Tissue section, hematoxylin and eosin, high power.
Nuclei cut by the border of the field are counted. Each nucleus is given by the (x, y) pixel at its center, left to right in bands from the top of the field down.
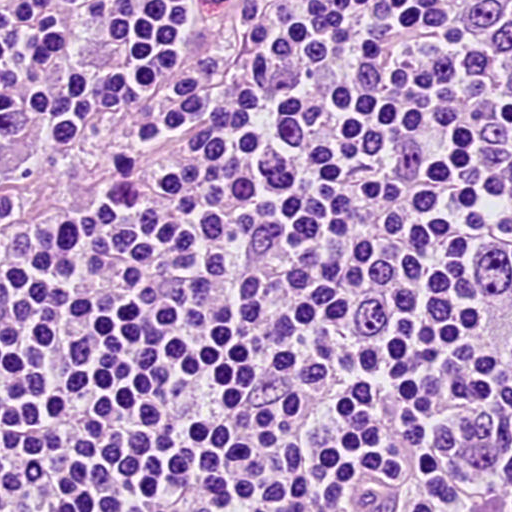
The field holds 292 nuclei.
Nuclei:
(3, 20); (11, 37); (23, 11); (40, 2); (40, 54); (46, 22); (52, 41); (97, 7); (118, 27); (124, 7)
(140, 49); (142, 28); (154, 9); (165, 33); (167, 57); (177, 14); (249, 9); (257, 33); (280, 45); (283, 14)
(296, 31); (315, 7); (315, 50); (318, 22); (334, 17); (339, 35); (341, 3); (360, 1); (370, 49); (380, 29)
(381, 9); (397, 2); (409, 16); (425, 2); (433, 16); (453, 35); (474, 63); (485, 12); (504, 36); (4, 101)
(7, 77); (12, 121); (39, 101); (60, 106); (75, 84); (81, 108); (109, 99); (115, 82); (144, 75); (173, 119)
(185, 85); (191, 103); (207, 64); (220, 116); (239, 118); (247, 99); (259, 70); (283, 80); (289, 106); (310, 114)
(341, 95); (351, 127); (365, 104); (367, 76); (386, 113); (398, 77); (411, 118); (423, 79); (443, 69); (443, 115)
(445, 93); (475, 87); (507, 112); (25, 172); (63, 131); (123, 164); (147, 131); (171, 183); (189, 173); (199, 139)
(211, 173); (213, 148); (230, 167); (242, 188); (247, 141); (274, 167); (290, 131); (320, 154); (325, 191); (330, 171)
(348, 149); (371, 188); (372, 141); (390, 191); (408, 160); (437, 171); (458, 157); (462, 136); (469, 175); (493, 132)
(493, 184); (495, 153); (4, 205); (21, 244); (44, 238); (66, 234); (87, 224); (99, 245); (106, 214); (123, 192)
(123, 239); (141, 251); (147, 220); (167, 231); (183, 239); (186, 203); (210, 225); (213, 195); (246, 223); (260, 239)
(265, 207); (274, 228); (291, 206); (294, 238); (305, 226); (314, 207); (336, 226); (339, 203); (362, 250); (393, 222)
(418, 235); (424, 200); (437, 225); (456, 247); (466, 195); (474, 219); (505, 223); (3, 294); (16, 276); (21, 309)
(37, 291); (40, 259); (47, 313); (57, 297); (63, 267); (80, 305); (94, 265); (105, 303); (127, 311); (131, 275)
(147, 294); (166, 316); (179, 296); (184, 260); (194, 317); (200, 289); (214, 263); (221, 315); (248, 287); (249, 309)
(297, 278); (303, 312); (322, 294); (330, 270); (336, 308); (354, 275); (369, 317); (380, 271); (405, 300); (410, 266)
(438, 281); (438, 308); (454, 268); (464, 288); (468, 317); (493, 272); (7, 335); (12, 361); (33, 355); (35, 383)
(42, 333); (77, 380); (79, 349); (102, 377); (103, 324); (108, 359); (112, 343); (122, 370); (130, 331); (141, 382)
(147, 357); (152, 333); (159, 374); (175, 348); (189, 364); (209, 354); (220, 334); (223, 373); (237, 352); (244, 375)
(255, 343); (283, 359); (284, 325); (313, 372); (323, 343); (346, 362); (368, 358); (396, 347); (397, 370); (404, 327)
(425, 333); (428, 354); (448, 332); (463, 353); (484, 363); (9, 416); (10, 438); (16, 389); (29, 413); (31, 445)
(53, 441); (54, 405); (84, 447); (93, 428); (102, 406); (124, 397); (139, 443); (148, 413); (163, 442); (178, 386)
(197, 431); (220, 435); (230, 397); (243, 418); (264, 417); (265, 438); (269, 391); (290, 403); (344, 405); (349, 441)
(359, 420); (361, 391); (369, 435); (407, 389); (407, 416); (414, 434); (421, 403); (429, 385); (442, 437); (457, 389)
(466, 429); (482, 388); (483, 424); (504, 434); (507, 395); (10, 480); (32, 471); (66, 507); (67, 485); (78, 471)
(83, 502); (99, 473); (109, 505); (111, 452); (128, 465); (147, 485); (153, 465); (175, 479); (180, 461); (208, 461)
(214, 483); (221, 498); (237, 451); (244, 487); (254, 467); (273, 492); (291, 458); (298, 487); (319, 471); (328, 457)
(333, 491); (344, 471); (366, 497); (371, 460); (388, 503); (390, 468); (420, 508); (426, 463); (435, 485); (447, 494)
(480, 454); (508, 469)